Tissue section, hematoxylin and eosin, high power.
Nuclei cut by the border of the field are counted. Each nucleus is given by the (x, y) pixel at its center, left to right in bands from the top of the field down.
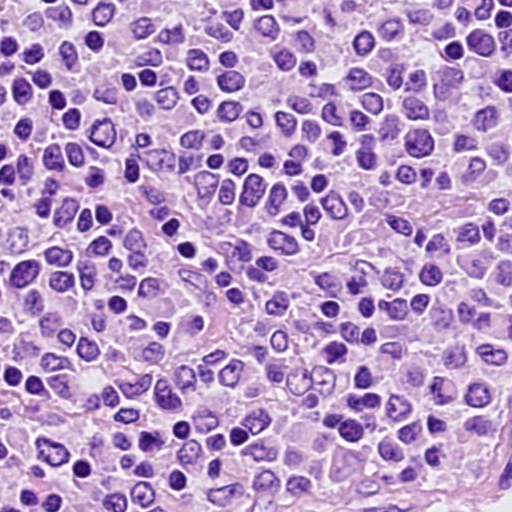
The field holds 259 nuclei.
Nuclei:
(7, 45), (33, 21), (33, 54), (50, 0), (60, 15), (68, 54), (80, 1), (93, 40), (102, 13), (142, 27)
(149, 58), (172, 34), (197, 60), (218, 31), (228, 58), (233, 16), (261, 4), (268, 25), (285, 59), (306, 40)
(328, 17), (347, 5), (363, 42), (388, 28), (421, 16), (442, 3), (443, 31), (453, 49), (462, 15), (481, 42)
(483, 9), (502, 18), (505, 2), (506, 41), (2, 94), (5, 67), (21, 90), (23, 127), (41, 78), (56, 99)
(71, 118), (105, 94), (128, 81), (145, 108), (147, 76), (167, 97), (191, 85), (201, 103), (229, 110), (230, 81)
(253, 119), (286, 122), (299, 104), (307, 68), (327, 90), (330, 114), (357, 78), (358, 121), (371, 102), (389, 126)
(393, 74), (414, 108), (415, 80), (445, 81), (485, 118), (505, 81), (2, 150), (6, 174), (24, 168), (51, 186)
(53, 157), (74, 154), (90, 149), (95, 177), (103, 132), (131, 170), (142, 139), (159, 160), (184, 162), (192, 138)
(205, 183), (215, 160), (217, 141), (238, 165), (247, 142), (252, 189), (265, 160), (291, 166), (297, 152), (300, 189)
(311, 131), (319, 182), (337, 141), (365, 158), (367, 141), (384, 178), (406, 174), (418, 143), (426, 176), (444, 180)
(465, 142), (472, 169), (499, 151), (7, 193), (17, 239), (43, 206), (52, 254), (66, 212), (84, 220), (98, 247)
(102, 214), (115, 229), (134, 241), (152, 194), (159, 212), (170, 226), (185, 249), (226, 192), (241, 252), (275, 197)
(283, 242), (291, 218), (307, 234), (312, 213), (334, 204), (355, 200), (399, 224), (419, 237), (438, 242), (468, 234)
(489, 229), (498, 206), (504, 243), (3, 265), (24, 272), (32, 303), (61, 280), (65, 258), (86, 273), (99, 304)
(114, 264), (117, 304), (126, 281), (136, 259), (148, 287), (193, 278), (209, 298), (210, 264), (222, 278), (234, 264)
(234, 295), (256, 274), (266, 263), (276, 303), (328, 282), (329, 308), (355, 284), (365, 267), (366, 306), (392, 278)
(395, 308), (419, 302), (430, 275), (440, 316), (463, 313), (477, 263), (479, 296), (504, 272), (4, 325), (12, 375)
(24, 350), (49, 324), (51, 362), (66, 336), (86, 348), (98, 323), (114, 354), (135, 320), (153, 351), (161, 328)
(183, 376), (197, 322), (205, 373), (213, 357), (231, 373), (259, 352), (274, 373), (279, 340), (298, 381), (300, 324)
(323, 380), (325, 326), (335, 351), (348, 332), (362, 377), (368, 336), (391, 348), (415, 376), (454, 356), (482, 320)
(484, 347), (493, 357), (5, 413), (33, 384), (51, 418), (60, 385), (93, 401), (95, 446), (109, 396), (121, 441)
(126, 415), (136, 386), (147, 440), (166, 395), (180, 428), (205, 422), (215, 442), (238, 436), (251, 391), (256, 420)
(310, 400), (322, 442), (332, 420), (350, 430), (354, 402), (369, 422), (371, 399), (398, 407), (409, 431), (435, 423)
(442, 391), (477, 395), (477, 424), (2, 450), (9, 509), (28, 497), (37, 470), (51, 450), (51, 502), (81, 468)
(115, 502), (127, 460), (142, 494), (144, 468), (156, 509), (176, 479), (189, 451), (214, 467), (226, 493), (260, 452)
(264, 504), (266, 481), (291, 458), (297, 484), (367, 487), (390, 449), (408, 474), (433, 454), (506, 475)